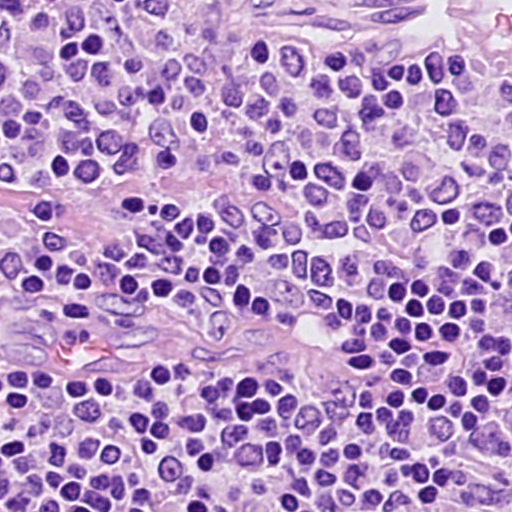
Tissue section, hematoxylin and eosin, high power.
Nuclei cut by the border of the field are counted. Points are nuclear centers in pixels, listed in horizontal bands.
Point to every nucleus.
(3, 32) (11, 6) (41, 19) (42, 54) (68, 49) (73, 21) (92, 43) (106, 20) (157, 6) (164, 39)
(194, 63) (208, 34) (260, 51) (290, 60) (303, 11) (330, 22) (335, 60) (356, 55) (381, 2) (386, 53)
(393, 14) (455, 63) (502, 23) (1, 72) (9, 105) (31, 89) (32, 117) (47, 72) (54, 102) (74, 110)
(77, 68) (83, 126) (101, 72) (105, 107) (127, 95) (132, 65) (141, 91) (156, 95) (171, 68) (176, 102)
(193, 85) (198, 121) (233, 97) (256, 109) (268, 83) (273, 124) (288, 106) (320, 85) (325, 116) (350, 85)
(368, 100) (369, 113) (378, 78) (393, 98) (396, 71) (414, 74) (433, 66) (443, 101) (462, 82) (506, 91)
(5, 171) (11, 128) (16, 154) (31, 133) (36, 149) (40, 178) (59, 165) (68, 140) (86, 146) (86, 169)
(109, 141) (125, 157) (163, 133) (165, 158) (203, 162) (229, 156) (245, 131) (254, 147) (261, 182) (276, 159)
(281, 185) (298, 170) (305, 137) (323, 137) (329, 174) (350, 143) (361, 181) (376, 172) (393, 183) (403, 137)
(409, 170) (445, 190) (454, 135) (472, 167) (478, 140) (495, 177) (499, 156) (43, 210) (52, 240) (59, 209)
(113, 252) (133, 204) (147, 243) (152, 209) (157, 224) (169, 211) (172, 242) (184, 227) (200, 239) (204, 224)
(218, 244) (220, 202) (228, 233) (232, 216) (244, 253) (264, 235) (265, 214) (292, 234) (311, 220) (316, 193)
(335, 229) (355, 207) (361, 232) (376, 217) (390, 200) (402, 205) (415, 195) (423, 219) (450, 215) (475, 232)
(487, 212) (497, 236) (509, 203) (11, 264) (32, 284) (42, 262) (45, 314) (63, 274) (76, 311) (77, 257)
(81, 280) (106, 271) (118, 304) (128, 283) (136, 260) (142, 294) (161, 287) (170, 263) (182, 297) (191, 274)
(210, 294) (211, 274) (217, 259) (230, 274) (241, 295) (259, 304) (277, 259) (284, 292) (285, 318) (298, 263)
(319, 297) (320, 271) (332, 319) (344, 307) (350, 263) (362, 313) (375, 288) (380, 266) (383, 314) (395, 272)
(396, 290) (414, 307) (419, 287) (435, 304) (445, 288) (448, 275) (458, 308) (460, 259) (471, 286) (477, 305)
(483, 270) (495, 285) (17, 378) (24, 352) (35, 329) (42, 379) (68, 337) (83, 336) (105, 364) (124, 322)
(131, 336) (159, 374) (180, 371) (215, 354) (218, 324) (286, 374) (353, 345) (358, 329) (360, 361) (373, 380)
(378, 331) (385, 357) (399, 345) (401, 375) (403, 325) (410, 360) (422, 330) (430, 372) (435, 357) (449, 330)
(477, 324) (479, 376) (486, 341) (493, 363) (501, 344) (16, 398) (38, 427) (49, 396) (63, 424) (76, 388)
(87, 410) (88, 446) (102, 386) (114, 423) (138, 421) (142, 389) (148, 445) (158, 429) (159, 410) (193, 422)
(193, 446) (209, 393) (224, 384) (225, 414) (233, 433) (243, 411) (246, 386) (259, 405) (267, 425) (273, 387)
(287, 405) (292, 443) (306, 416) (327, 434) (335, 409) (345, 394) (364, 422) (365, 399) (383, 413) (395, 398)
(397, 430) (405, 416) (420, 394) (436, 401) (441, 427) (455, 409) (457, 385) (467, 420) (479, 402) (490, 439)
(496, 384) (3, 486) (12, 448) (12, 503) (21, 464) (34, 484) (49, 507) (53, 478) (56, 453) (70, 490)
(76, 470) (80, 509) (96, 500) (99, 481) (110, 454) (117, 487) (133, 479) (135, 509) (141, 496) (169, 468)
(184, 483) (196, 506) (202, 493) (205, 460) (219, 509) (233, 492) (249, 454) (258, 485) (273, 451) (289, 501)
(301, 486) (305, 455) (325, 477) (325, 502) (328, 457) (346, 496) (352, 450) (355, 472) (372, 495) (383, 450)
(391, 477) (395, 500) (399, 453) (405, 469) (419, 471) (428, 493) (432, 462) (441, 476) (458, 476) (485, 493)
(500, 477)
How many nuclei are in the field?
The field holds 311 nuclei.